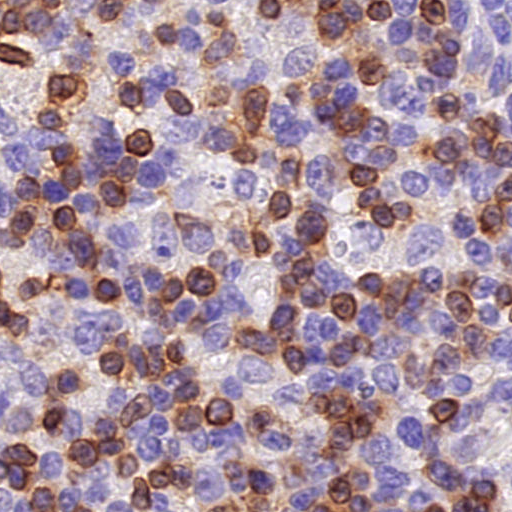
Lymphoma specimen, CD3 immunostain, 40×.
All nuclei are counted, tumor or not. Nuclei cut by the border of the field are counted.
About 50% of the roughly 220 nuclei counted are positive.